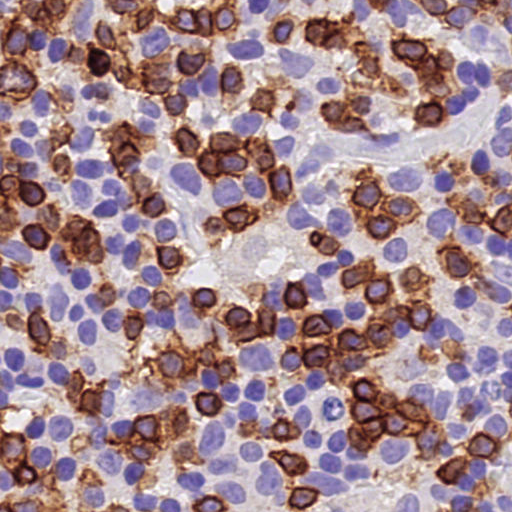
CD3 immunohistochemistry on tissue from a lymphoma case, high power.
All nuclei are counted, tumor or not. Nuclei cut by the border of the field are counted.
CD3-positive cells: about 40% of roughly 250 counted